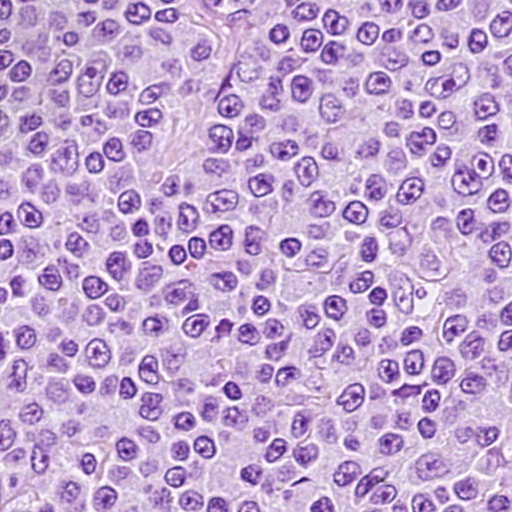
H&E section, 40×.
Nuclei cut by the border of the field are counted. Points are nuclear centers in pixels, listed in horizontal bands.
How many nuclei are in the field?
The field holds 246 nuclei.
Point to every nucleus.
(3, 34) (4, 58) (5, 8) (27, 16) (56, 20) (69, 37) (86, 17) (105, 28) (109, 3) (130, 52)
(137, 13) (160, 34) (165, 1) (166, 14) (200, 49) (237, 16) (278, 33) (288, 63) (304, 11) (310, 39)
(331, 51) (333, 21) (367, 32) (391, 4) (392, 34) (392, 57) (419, 8) (420, 33) (430, 57) (447, 4)
(449, 39) (476, 40) (478, 8) (501, 24) (2, 90) (2, 121) (18, 93) (20, 71) (28, 122) (59, 97)
(61, 72) (62, 121) (86, 120) (91, 77) (116, 82) (147, 116) (153, 92) (172, 66) (189, 86) (229, 105)
(247, 68) (253, 122) (271, 93) (300, 87) (330, 107) (350, 86) (377, 82) (403, 107) (426, 108) (445, 119)
(448, 80) (486, 106) (494, 78) (507, 65) (4, 157) (4, 188) (31, 176) (37, 141) (49, 191) (65, 157)
(93, 161) (113, 149) (118, 178) (140, 139) (169, 184) (187, 186) (215, 165) (220, 137) (243, 140) (261, 184)
(283, 148) (286, 188) (305, 170) (329, 151) (368, 147) (374, 186) (391, 128) (395, 160) (409, 190) (419, 140)
(440, 154) (465, 181) (482, 164) (487, 133) (506, 166) (4, 248) (6, 222) (27, 248) (28, 214) (75, 243)
(88, 222) (116, 231) (127, 200) (139, 227) (142, 247) (154, 203) (161, 223) (176, 253) (186, 217) (195, 246)
(220, 199) (220, 237) (251, 239) (289, 245) (318, 229) (320, 205) (354, 211) (368, 249) (390, 217) (399, 241)
(441, 223) (465, 220) (493, 230) (498, 200) (500, 253) (2, 294) (17, 284) (38, 305) (49, 277) (68, 268)
(92, 313) (93, 286) (114, 301) (115, 264) (147, 276) (176, 291) (189, 305) (223, 280) (242, 265) (259, 304)
(265, 277) (308, 315) (315, 257) (334, 306) (360, 281) (375, 316) (376, 295) (401, 291) (420, 292) (429, 260)
(454, 298) (489, 274) (495, 294) (506, 314) (1, 347) (17, 375) (24, 336) (56, 362) (67, 346) (83, 383)
(96, 352) (148, 369) (151, 324) (170, 359) (195, 324) (224, 327) (247, 333) (263, 372) (271, 327) (276, 349)
(286, 374) (321, 342) (343, 354) (363, 337) (386, 343) (388, 369) (410, 334) (413, 361) (442, 370) (453, 326)
(471, 345) (472, 383) (487, 321) (495, 370) (505, 340) (5, 434) (30, 412) (47, 437) (57, 392) (69, 427)
(108, 384) (126, 387) (147, 433) (150, 405) (183, 420) (203, 446) (208, 408) (231, 390) (233, 416) (260, 434)
(262, 404) (299, 423) (329, 433) (350, 396) (350, 442) (376, 391) (376, 421) (389, 442) (402, 419) (408, 389)
(425, 427) (430, 399) (463, 433) (486, 434) (12, 480) (16, 453) (39, 458) (45, 507) (69, 491) (87, 462)
(103, 497) (117, 473) (125, 448) (147, 468) (162, 499) (174, 475) (179, 449) (190, 500) (216, 505) (249, 506)
(250, 473) (275, 449) (285, 472) (304, 453) (322, 505) (346, 472) (368, 481) (383, 493) (399, 507) (422, 503)
(429, 466) (440, 494) (454, 508) (466, 487) (495, 458) (498, 502)